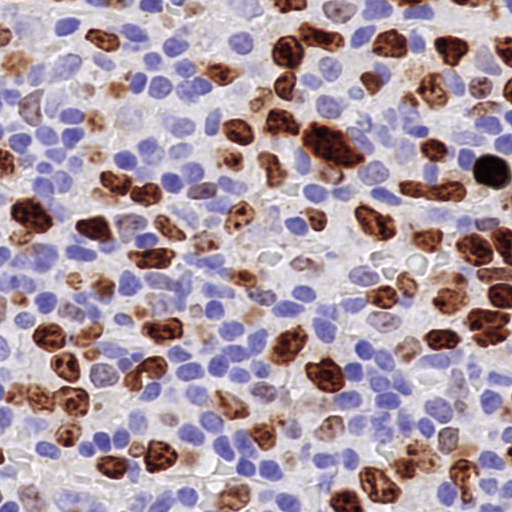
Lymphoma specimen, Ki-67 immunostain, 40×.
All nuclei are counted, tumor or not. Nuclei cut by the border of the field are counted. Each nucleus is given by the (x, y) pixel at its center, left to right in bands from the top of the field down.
40% of the counted nuclei are positive (101 of 252).
Positive:
(4, 34) (14, 63) (103, 39) (287, 52) (290, 4) (320, 36) (339, 10) (390, 43) (410, 2) (450, 48)
(460, 1) (504, 47) (32, 107) (94, 119) (117, 89) (222, 73) (256, 103) (280, 122) (284, 84) (372, 82)
(410, 98) (432, 89) (480, 87) (483, 107) (508, 89) (5, 162) (115, 181) (202, 191) (229, 158) (237, 130)
(271, 167) (329, 145) (330, 175) (412, 188) (432, 148) (445, 191) (489, 169) (20, 237) (30, 214) (93, 227)
(129, 225) (146, 194) (169, 228) (204, 242) (238, 218) (316, 218) (374, 222) (428, 238) (474, 248) (487, 222)
(503, 242) (2, 307) (18, 299) (71, 312) (74, 280) (103, 289) (151, 257) (161, 305) (242, 278) (262, 296)
(383, 296) (406, 282) (449, 300) (486, 318) (494, 274) (501, 295) (48, 336) (65, 366) (87, 335) (91, 353)
(102, 375) (135, 380) (154, 366) (162, 329) (288, 346) (325, 374) (383, 321) (409, 347) (441, 339) (490, 336)
(15, 393) (39, 397) (67, 434) (72, 401) (167, 419) (232, 404) (263, 435) (264, 391) (331, 427) (448, 438)
(457, 385) (1, 455) (112, 466) (135, 449) (159, 455) (235, 497) (345, 501) (379, 485) (405, 468) (423, 456)
(462, 478)
Negative:
(66, 25) (97, 1) (102, 60) (132, 32) (151, 5) (151, 60) (174, 46) (241, 42) (245, 7) (362, 36)
(377, 9) (416, 41) (418, 12) (486, 61) (12, 96) (36, 74) (54, 100) (64, 66) (71, 115) (138, 82)
(159, 86) (182, 127) (184, 67) (186, 91) (202, 84) (212, 121) (310, 80) (328, 106) (329, 68) (354, 92)
(364, 120) (382, 70) (389, 116) (408, 116) (453, 81) (488, 125) (508, 116) (19, 141) (42, 189) (43, 166)
(46, 135) (56, 154) (61, 180) (71, 135) (125, 160) (147, 146) (154, 156) (171, 182) (180, 150) (191, 172)
(225, 183) (302, 161) (359, 139) (373, 172) (386, 136) (404, 151) (419, 131) (430, 172) (465, 158) (468, 137)
(504, 142) (3, 253) (80, 252) (108, 246) (146, 240) (219, 204) (296, 225) (315, 193) (344, 192) (385, 195)
(463, 223) (5, 281) (20, 262) (23, 284) (24, 319) (44, 256) (45, 301) (81, 297) (93, 312) (122, 319)
(128, 282) (159, 281) (184, 289) (212, 261) (214, 310) (217, 290) (287, 308) (303, 293) (327, 310) (352, 303)
(363, 276) (3, 348) (111, 349) (124, 364) (137, 355) (178, 354) (189, 371) (218, 364) (231, 329) (234, 352)
(239, 375) (257, 341) (259, 367) (323, 329) (354, 371) (364, 348) (378, 383) (384, 358) (400, 383) (434, 359)
(474, 369) (499, 378) (1, 391) (4, 417) (102, 440) (121, 438) (137, 420) (150, 391) (190, 434) (195, 393)
(212, 421) (223, 447) (244, 442) (293, 429) (347, 399) (357, 424) (381, 427) (388, 400) (405, 422) (427, 427)
(438, 409) (490, 401) (507, 434) (8, 507) (47, 450) (85, 448) (133, 471) (140, 501) (163, 502) (186, 495)
(245, 467) (269, 469) (285, 502) (323, 459) (325, 481) (349, 459) (446, 492) (488, 484) (490, 507) (491, 460)
(507, 488)